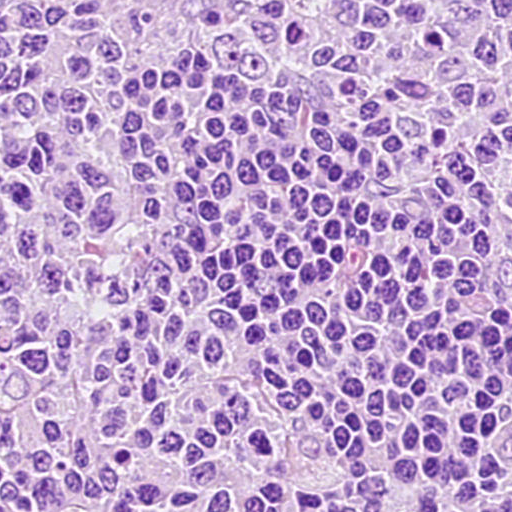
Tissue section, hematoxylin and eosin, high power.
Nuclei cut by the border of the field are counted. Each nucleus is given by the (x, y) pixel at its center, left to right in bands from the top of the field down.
Nuclei:
(2, 23) (4, 47) (29, 16) (31, 44) (54, 14) (84, 23) (85, 7) (108, 50) (135, 24) (183, 60)
(200, 62) (211, 17) (226, 51) (263, 30) (272, 8) (293, 33) (322, 55) (345, 63) (362, 40) (377, 16)
(411, 12) (434, 39) (485, 50) (501, 6) (2, 69) (10, 80) (24, 103) (32, 72) (49, 100) (72, 99)
(73, 124) (78, 65) (91, 120) (111, 75) (115, 99) (131, 85) (132, 121) (149, 78) (159, 108) (170, 79)
(176, 110) (195, 80) (215, 101) (215, 127) (224, 82) (238, 93) (238, 124) (252, 66) (258, 94) (258, 118)
(275, 99) (292, 104) (320, 117) (347, 86) (369, 110) (377, 127) (390, 94) (408, 125) (411, 87) (464, 93)
(486, 98) (500, 116) (16, 158) (35, 161) (45, 145) (90, 174) (128, 147) (141, 170) (146, 144) (162, 162)
(182, 190) (188, 143) (192, 173) (199, 161) (219, 152) (221, 185) (246, 172) (264, 159) (278, 174) (300, 170)
(304, 154) (321, 138) (324, 160) (334, 172) (347, 140) (353, 179) (364, 156) (382, 170) (392, 142) (419, 153)
(438, 137) (444, 185) (459, 168) (487, 148) (508, 133) (20, 196) (27, 243) (70, 229) (74, 200) (102, 213)
(152, 208) (171, 235) (185, 212) (197, 238) (208, 210) (232, 216) (244, 252) (258, 198) (263, 225) (281, 241)
(297, 195) (301, 214) (318, 244) (321, 204) (332, 228) (336, 254) (344, 205) (358, 234) (361, 213) (379, 219)
(400, 221) (403, 254) (423, 229) (444, 234) (453, 214) (468, 226) (480, 193) (481, 243) (4, 282) (11, 308)
(50, 278) (116, 293) (156, 276) (156, 303) (181, 257) (193, 293) (209, 267) (221, 318) (225, 258) (226, 281)
(231, 299) (248, 312) (249, 274) (268, 258) (269, 303) (286, 287) (292, 256) (292, 319) (307, 273) (315, 312)
(323, 269) (353, 298) (365, 280) (372, 310) (381, 265) (387, 290) (397, 315) (413, 268) (416, 297) (432, 319)
(442, 267) (451, 305) (464, 287) (468, 269) (500, 315) (505, 271) (34, 359) (41, 320) (63, 338) (101, 372)
(122, 352) (140, 325) (152, 353) (171, 366) (172, 328) (192, 341) (212, 349) (254, 334) (271, 355) (274, 378)
(303, 358) (314, 343) (334, 329) (364, 341) (375, 368) (402, 375) (413, 330) (417, 354) (429, 340) (437, 367)
(441, 341) (451, 357) (463, 329) (471, 361) (490, 335) (497, 354) (508, 345) (15, 386) (50, 430) (114, 420)
(124, 391) (142, 438) (149, 389) (158, 413) (170, 442) (205, 436) (221, 423) (238, 407) (259, 442) (288, 399)
(302, 387) (309, 445) (315, 410) (327, 423) (328, 396) (341, 406) (341, 437) (351, 387) (352, 421) (375, 402)
(375, 430) (392, 398) (407, 400) (410, 435) (418, 386) (432, 442) (433, 424) (454, 390) (468, 421) (468, 446)
(482, 400) (487, 423) (493, 385) (503, 412) (8, 491) (12, 459) (21, 478) (23, 503) (41, 460) (43, 490)
(73, 480) (80, 453) (91, 488) (107, 477) (121, 456) (147, 492) (182, 497) (192, 453) (204, 472) (220, 501)
(254, 505) (271, 491) (309, 499) (355, 448) (357, 468) (371, 487) (392, 449) (405, 469) (430, 466) (453, 469)
(466, 490) (487, 465) (488, 485)
The field holds 263 nuclei.